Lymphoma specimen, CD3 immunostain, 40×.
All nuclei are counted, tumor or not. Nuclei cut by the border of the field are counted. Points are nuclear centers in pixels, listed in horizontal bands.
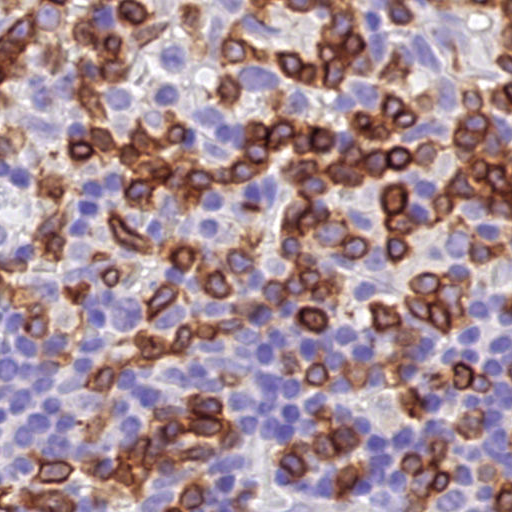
46% of the counted nuclei are positive (121 positive).
Positive:
(19, 30) (83, 34) (113, 43) (133, 12) (149, 34) (233, 51) (290, 63) (300, 4) (325, 53) (337, 29)
(354, 43) (398, 12) (505, 61) (90, 101) (114, 70) (228, 89) (307, 75) (334, 73) (360, 64) (363, 121)
(392, 105) (405, 119) (472, 99) (476, 122) (508, 90) (49, 187) (81, 151) (100, 137) (128, 154) (138, 189)
(144, 141) (159, 172) (175, 134) (176, 177) (199, 178) (221, 173) (242, 172) (255, 152) (256, 131) (278, 134)
(300, 143) (301, 170) (313, 185) (322, 140) (343, 174) (353, 156) (374, 162) (398, 157) (425, 155) (459, 184)
(465, 139) (477, 168) (496, 176) (50, 224) (54, 244) (127, 235) (187, 198) (291, 245) (296, 209) (319, 208)
(330, 232) (355, 247) (394, 198) (396, 247) (400, 223) (443, 205) (478, 251) (501, 208) (12, 265) (24, 296)
(77, 293) (110, 277) (159, 300) (182, 256) (215, 282) (237, 260) (275, 291) (295, 285) (304, 259) (309, 278)
(312, 318) (321, 292) (384, 315) (417, 306) (423, 281) (439, 316) (452, 297) (36, 325) (104, 377) (154, 347)
(181, 337) (206, 331) (231, 325) (289, 362) (317, 373) (356, 373) (461, 375) (480, 382) (155, 446) (168, 411)
(172, 429) (205, 424) (208, 407) (323, 445) (344, 437) (470, 423) (54, 471) (59, 502) (121, 472) (137, 452)
(166, 466) (190, 496) (198, 453) (293, 463) (347, 477) (411, 464) (422, 482) (437, 449) (440, 481) (486, 474)
(504, 499)